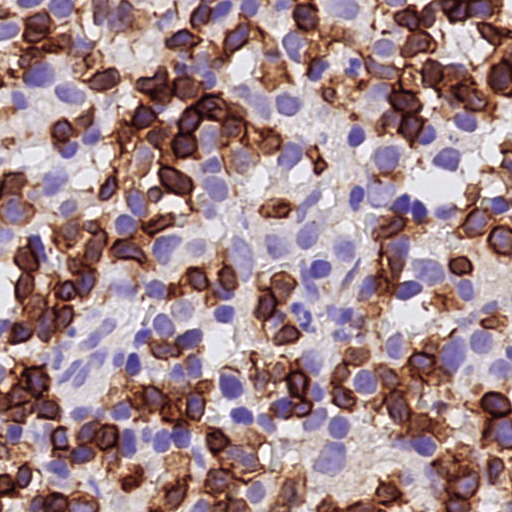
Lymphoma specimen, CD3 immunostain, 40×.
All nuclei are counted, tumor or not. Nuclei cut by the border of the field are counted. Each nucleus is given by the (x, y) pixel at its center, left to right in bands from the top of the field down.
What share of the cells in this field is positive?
49% (98 positive).
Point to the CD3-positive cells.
(25, 59) (33, 34) (39, 19) (99, 9) (121, 16) (180, 38) (200, 15) (235, 38) (304, 15) (407, 18)
(416, 44) (428, 15) (459, 11) (481, 8) (488, 32) (103, 79) (143, 117) (151, 79) (162, 94) (179, 67)
(185, 87) (188, 120) (212, 107) (379, 69) (390, 117) (404, 101) (407, 80) (410, 127) (431, 71) (470, 98)
(500, 76) (62, 129) (108, 187) (174, 179) (182, 145) (231, 129) (239, 159) (70, 228) (91, 226) (95, 246)
(127, 250) (153, 193) (158, 223) (275, 208) (391, 227) (397, 254) (475, 222) (501, 239) (24, 286) (25, 258)
(64, 315) (66, 291) (86, 283) (198, 280) (227, 277) (266, 305) (276, 319) (282, 285) (460, 265) (21, 330)
(35, 379) (45, 324) (163, 349) (261, 378) (278, 369) (286, 333) (297, 383) (341, 372) (356, 355) (387, 376)
(420, 360) (490, 322) (17, 395) (19, 415) (44, 407) (59, 438) (86, 431) (105, 435) (152, 397) (194, 404)
(216, 441) (302, 408) (342, 397) (398, 408) (495, 403) (500, 430) (5, 484) (23, 475) (35, 503) (55, 502)
(80, 506) (81, 454) (175, 495) (218, 479) (386, 493) (457, 505) (466, 484) (494, 468)